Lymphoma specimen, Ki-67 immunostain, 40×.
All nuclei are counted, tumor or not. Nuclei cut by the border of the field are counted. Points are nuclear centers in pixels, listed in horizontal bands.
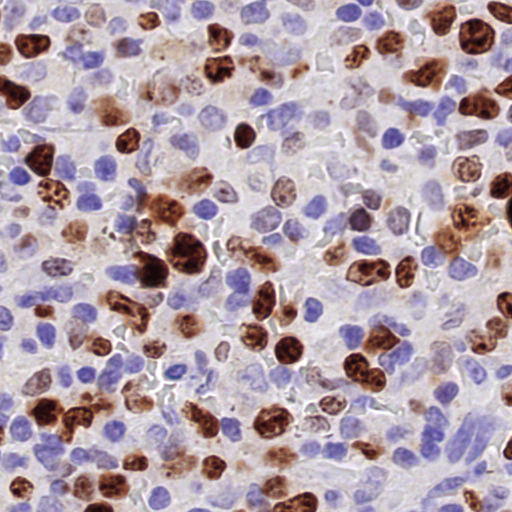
Ki-67-positive nuclei: 106 of 227 (47%)
Positive:
(5, 52) (31, 43) (79, 33) (95, 14) (126, 46) (148, 20) (219, 37) (303, 3) (345, 34) (355, 55)
(389, 42) (409, 4) (441, 19) (475, 35) (500, 11) (13, 91) (109, 110) (168, 92) (193, 84) (218, 69)
(261, 67) (357, 93) (366, 122) (386, 95) (423, 73) (479, 105) (504, 88) (40, 159) (128, 140) (195, 181)
(244, 135) (283, 191) (293, 141) (466, 167) (470, 138) (501, 185) (21, 211) (25, 246) (53, 193) (74, 230)
(142, 201) (145, 231) (166, 209) (186, 252) (223, 192) (236, 247) (266, 218) (336, 252) (359, 219) (371, 198)
(398, 220) (446, 239) (464, 216) (508, 209) (43, 311) (127, 307) (149, 296) (150, 269) (262, 259) (264, 300)
(287, 313) (368, 271) (406, 271) (504, 303) (37, 383) (75, 332) (101, 345) (153, 348) (187, 323) (222, 351)
(253, 335) (287, 349) (312, 374) (333, 382) (355, 366) (374, 380) (380, 340) (440, 356) (480, 340) (497, 326)
(1, 436) (44, 411) (76, 418) (135, 398) (171, 445) (200, 418) (270, 421) (317, 422) (330, 404) (507, 393)
(20, 487) (59, 486) (70, 463) (83, 486) (97, 507) (103, 459) (112, 484) (136, 461) (179, 465) (212, 468)
(274, 486) (279, 455) (297, 503) (367, 448) (471, 499) (508, 451)
Negative:
(12, 13) (37, 20) (66, 13) (73, 53) (93, 59) (116, 25) (172, 14) (201, 9) (228, 5) (246, 39)
(254, 13) (281, 52) (293, 22) (348, 11) (363, 1) (373, 20) (465, 63) (501, 61) (507, 37) (33, 71)
(35, 109) (76, 98) (102, 74) (159, 119) (212, 118) (260, 96) (282, 115) (318, 118) (417, 105) (443, 110)
(456, 83) (509, 114) (11, 143) (19, 176) (64, 167) (85, 186) (105, 167) (135, 184) (144, 156) (185, 142)
(336, 169) (388, 165) (391, 137) (427, 154) (504, 137) (13, 228) (47, 216) (89, 201) (124, 222) (128, 201)
(205, 209) (272, 238) (293, 228) (315, 207) (336, 224) (366, 244) (433, 194) (2, 263) (5, 318) (30, 297)
(55, 266) (60, 292) (84, 310) (120, 273) (176, 296) (210, 283) (236, 300) (237, 279) (312, 309) (432, 256)
(454, 317) (461, 269) (1, 342) (29, 344) (46, 333) (64, 375) (87, 374) (110, 373) (134, 363) (175, 371)
(200, 360) (253, 376) (279, 376) (350, 335) (389, 323) (395, 356) (474, 370) (503, 371) (3, 419) (5, 401)
(20, 428) (47, 447) (113, 429) (156, 432) (170, 414) (231, 428) (309, 447) (349, 427) (358, 405) (396, 432)
(431, 433) (436, 418) (445, 391) (461, 439) (481, 436) (14, 459) (21, 507) (48, 504) (159, 497) (196, 510)
(225, 497) (255, 496) (331, 495) (333, 449) (370, 484) (429, 450) (446, 486) (451, 507) (480, 468) (492, 503)
(498, 491)